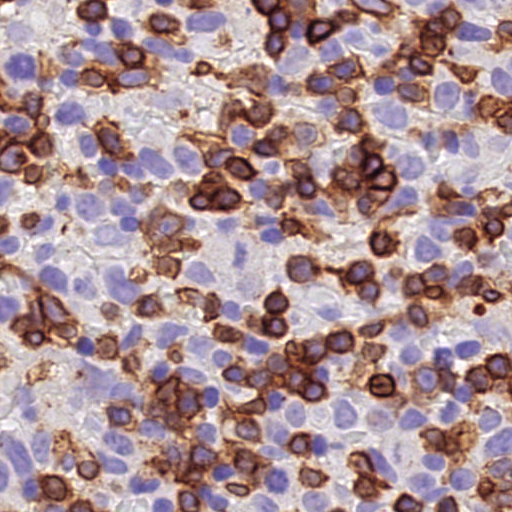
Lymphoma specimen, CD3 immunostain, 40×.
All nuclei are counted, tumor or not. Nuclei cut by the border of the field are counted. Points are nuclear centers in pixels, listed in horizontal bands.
Positive:
(93, 10), (131, 54), (160, 23), (199, 3), (264, 4), (273, 42), (277, 19), (295, 28), (299, 4), (318, 29)
(373, 5), (431, 42), (435, 25), (450, 17), (505, 27), (32, 102), (42, 121), (44, 82), (92, 77), (133, 78)
(259, 113), (320, 84), (344, 69), (346, 95), (349, 119), (410, 91), (419, 64), (463, 72), (488, 106), (505, 121)
(11, 158), (32, 173), (40, 144), (109, 141), (210, 183), (220, 157), (239, 168), (265, 149), (278, 134), (301, 169)
(304, 188), (305, 133), (346, 179), (354, 155), (370, 165), (383, 178), (445, 191), (29, 220), (170, 224), (198, 200)
(226, 198), (274, 193), (291, 226), (365, 202), (379, 242), (459, 209), (465, 239), (493, 228), (507, 209), (46, 310)
(108, 309), (137, 273), (146, 306), (168, 266), (187, 295), (210, 305), (275, 301), (299, 268), (359, 271), (369, 291)
(414, 284), (417, 315), (434, 273), (434, 292), (471, 287), (491, 296), (20, 323), (36, 338), (65, 330), (107, 346)
(131, 362), (225, 333), (233, 373), (260, 378), (275, 325), (277, 363), (296, 379), (311, 350), (338, 341), (372, 328)
(373, 351), (448, 380), (478, 379), (498, 366), (119, 415), (168, 391), (187, 402), (248, 429), (252, 407), (299, 444)
(313, 391), (382, 385), (435, 437), (54, 487), (80, 506), (89, 469), (188, 501), (202, 455), (237, 489), (243, 461)
(311, 477), (358, 463), (364, 488), (407, 504), (448, 505), (485, 486)
49% of the counted nuclei are positive (116 positive).